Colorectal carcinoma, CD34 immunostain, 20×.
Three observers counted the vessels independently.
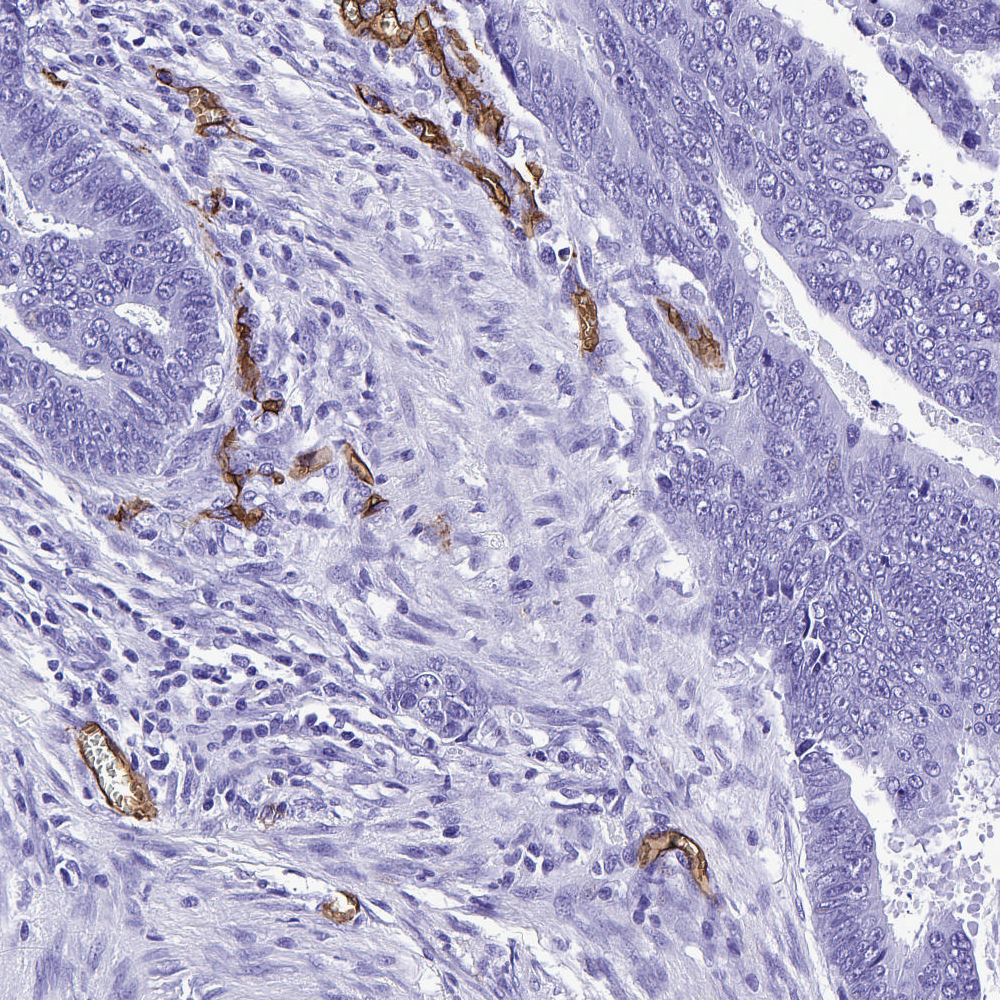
Vessel count, median: 18
Range across observers: 12 to 23
Microvessel density: about 70 per mm²